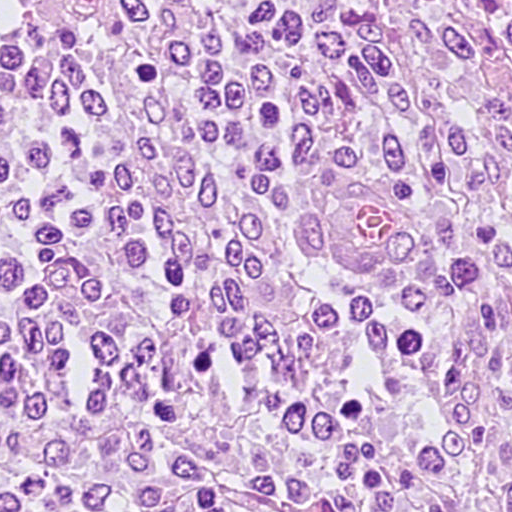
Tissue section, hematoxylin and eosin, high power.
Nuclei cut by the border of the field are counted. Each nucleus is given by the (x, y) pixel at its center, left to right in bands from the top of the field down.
Nuclei:
(10, 56), (66, 38), (135, 10), (168, 16), (179, 52), (212, 41), (250, 41), (262, 11), (288, 27), (323, 10)
(330, 43), (356, 16), (370, 32), (376, 59), (420, 29), (456, 42), (490, 5), (508, 32), (6, 81), (38, 75)
(59, 97), (71, 69), (93, 102), (146, 70), (153, 109), (208, 97), (212, 71), (234, 94), (260, 76), (269, 113)
(307, 100), (325, 97), (342, 92), (362, 72), (398, 95), (498, 108), (3, 168), (38, 153), (70, 140), (96, 177)
(122, 176), (146, 147), (162, 184), (184, 166), (207, 190), (209, 130), (232, 131), (260, 183), (266, 158), (300, 141)
(327, 176), (345, 156), (392, 151), (401, 189), (427, 137), (438, 171), (456, 139), (475, 178), (491, 167), (503, 136)
(22, 208), (45, 254), (48, 234), (55, 197), (81, 217), (117, 219), (135, 209), (135, 253), (162, 221), (181, 245)
(233, 251), (251, 225), (280, 197), (311, 230), (365, 231), (366, 210), (374, 220), (384, 229), (387, 216), (399, 245)
(445, 230), (485, 232), (502, 253), (10, 273), (35, 295), (58, 277), (67, 311), (74, 265), (91, 289), (173, 271)
(179, 303), (217, 297), (233, 293), (252, 267), (324, 315), (360, 307), (412, 296), (442, 285), (463, 271), (487, 315)
(3, 331), (6, 366), (30, 333), (54, 331), (59, 358), (101, 378), (104, 347), (129, 374), (143, 351), (167, 379)
(202, 361), (230, 325), (236, 350), (248, 346), (264, 331), (282, 364), (305, 343), (376, 334), (409, 340), (452, 380)
(459, 351), (495, 358), (7, 396), (12, 440), (35, 404), (96, 400), (145, 438), (164, 411), (272, 401), (294, 417)
(322, 425), (350, 407), (452, 443), (460, 413), (470, 392), (477, 433), (504, 401), (8, 502), (32, 483), (56, 452)
(62, 493), (96, 494), (137, 460), (149, 496), (183, 466), (205, 496), (263, 483), (297, 489), (342, 502), (343, 469)
(351, 450), (367, 449), (371, 477), (384, 499), (405, 478), (430, 458), (505, 451), (509, 498)
The field holds 158 nuclei.